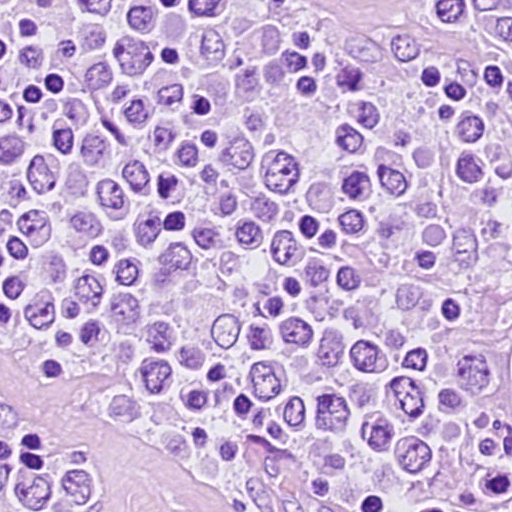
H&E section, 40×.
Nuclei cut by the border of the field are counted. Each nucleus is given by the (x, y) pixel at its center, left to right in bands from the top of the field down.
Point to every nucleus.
(2, 49); (27, 27); (30, 55); (44, 2); (65, 47); (94, 39); (97, 5); (132, 54); (138, 16); (167, 2)
(168, 54); (202, 5); (211, 45); (269, 39); (293, 59); (300, 39); (318, 61); (361, 49); (404, 47); (450, 9)
(485, 4); (504, 27); (4, 111); (32, 93); (53, 82); (76, 111); (97, 75); (120, 92); (136, 111); (170, 93)
(201, 106); (246, 80); (253, 120); (273, 73); (306, 84); (348, 76); (367, 114); (430, 76); (444, 111); (454, 90)
(465, 72); (492, 76); (10, 148); (15, 188); (40, 175); (63, 139); (91, 149); (114, 131); (135, 174); (162, 136)
(166, 184); (187, 153); (208, 173); (209, 137); (240, 152); (281, 172); (348, 137); (354, 183); (391, 179); (400, 137)
(422, 156); (468, 168); (470, 128); (504, 170); (6, 217); (16, 248); (29, 222); (81, 221); (98, 254); (109, 193)
(149, 228); (173, 220); (175, 255); (205, 236); (227, 202); (246, 232); (264, 208); (282, 246); (308, 225); (319, 197)
(326, 238); (350, 221); (426, 209); (434, 234); (464, 245); (488, 196); (489, 227); (1, 259); (4, 313); (13, 286)
(40, 314); (57, 269); (68, 308); (87, 290); (124, 308); (126, 272); (161, 276); (227, 261); (273, 305); (292, 286)
(316, 274); (347, 278); (407, 296); (425, 259); (450, 308); (50, 367); (64, 337); (90, 331); (121, 352); (155, 374)
(159, 335); (191, 357); (216, 372); (225, 330); (255, 337); (263, 381); (295, 330); (330, 347); (364, 355); (415, 358)
(471, 372); (6, 416); (31, 441); (125, 406); (196, 398); (199, 436); (242, 404); (273, 429); (293, 411); (330, 411)
(374, 434); (407, 394); (448, 397); (481, 421); (487, 446); (496, 424); (508, 442); (3, 474); (4, 450); (31, 460)
(33, 493); (76, 484); (78, 457); (228, 449); (238, 504); (257, 492); (270, 466); (292, 506); (319, 485); (324, 509)
(333, 461); (371, 504); (412, 454); (431, 509); (467, 499); (497, 484)
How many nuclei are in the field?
The field holds 156 nuclei.